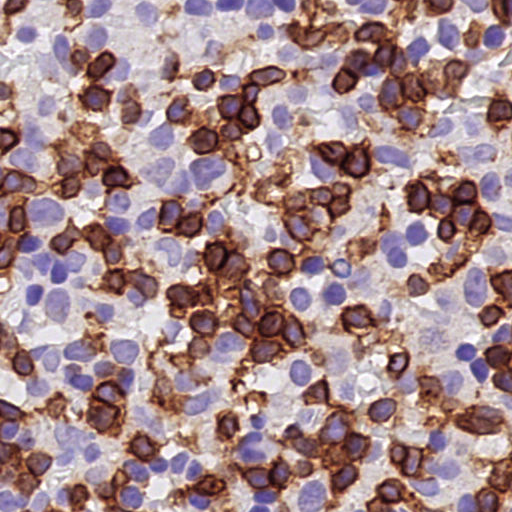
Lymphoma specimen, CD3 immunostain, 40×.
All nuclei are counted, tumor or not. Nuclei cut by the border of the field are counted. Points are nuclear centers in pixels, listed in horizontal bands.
Positive:
(13, 4); (74, 6); (80, 57); (303, 34); (356, 60); (369, 30); (383, 54); (398, 61); (440, 3); (472, 34)
(500, 9); (4, 90); (95, 98); (101, 65); (130, 110); (178, 109); (203, 78); (229, 105); (248, 116); (250, 91)
(266, 74); (343, 82); (370, 68); (388, 91); (407, 117); (412, 87); (453, 74); (499, 110); (7, 139); (17, 182)
(66, 162); (70, 186); (84, 130); (94, 162); (102, 149); (115, 176); (203, 139); (232, 130); (331, 151); (340, 188)
(357, 162); (6, 252); (17, 218); (64, 239); (96, 235); (112, 252); (168, 213); (190, 224); (215, 255); (295, 226)
(318, 215); (320, 194); (338, 205); (418, 197); (439, 202); (445, 229); (464, 216); (465, 192); (479, 224); (114, 278)
(145, 284); (181, 295); (234, 263); (248, 302); (281, 260); (357, 316); (416, 284); (490, 314); (503, 285); (23, 362)
(125, 378); (197, 348); (204, 322); (243, 324); (265, 349); (270, 322); (292, 331); (397, 362); (496, 356); (503, 379)
(9, 410); (57, 405); (101, 414); (108, 392); (142, 447); (229, 425); (292, 433); (305, 446); (316, 392); (334, 428)
(354, 444); (382, 409); (430, 385); (485, 418); (4, 451); (26, 482); (38, 462); (79, 495); (106, 490); (210, 485)
(256, 476); (279, 473); (304, 469); (344, 477); (389, 492); (397, 453); (413, 461); (486, 501); (501, 474)
49% of the counted nuclei are positive (109 positive).